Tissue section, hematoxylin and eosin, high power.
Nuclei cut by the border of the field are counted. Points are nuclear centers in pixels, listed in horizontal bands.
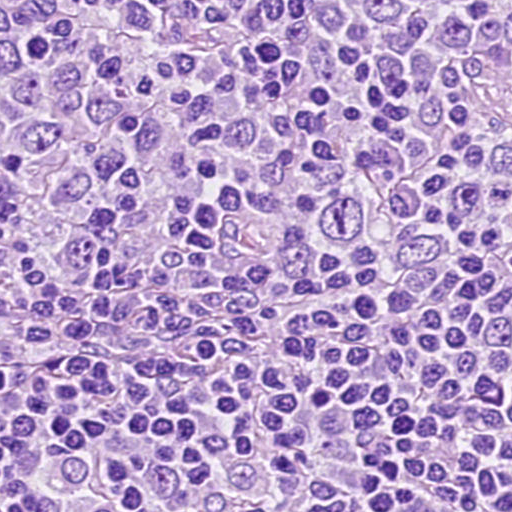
The field holds 277 nuclei.
Nuclei:
(3, 21); (8, 55); (19, 17); (36, 47); (45, 5); (63, 27); (90, 1); (96, 52); (138, 14); (155, 1)
(175, 31); (184, 63); (185, 10); (214, 15); (236, 3); (246, 54); (255, 21); (267, 51); (273, 8); (295, 7)
(296, 32); (321, 61); (331, 18); (348, 54); (356, 30); (381, 9); (398, 41); (415, 25); (419, 63); (456, 35)
(476, 8); (490, 28); (499, 53); (508, 27); (25, 91); (68, 86); (102, 110); (110, 67); (128, 122); (144, 84)
(164, 69); (180, 96); (199, 104); (226, 82); (250, 91); (267, 75); (272, 87); (280, 124); (289, 70); (309, 121)
(319, 95); (351, 112); (362, 71); (374, 96); (379, 123); (389, 69); (394, 111); (400, 88); (421, 84); (431, 110)
(450, 76); (452, 96); (457, 113); (471, 66); (496, 124); (3, 188); (11, 161); (41, 136); (74, 187); (89, 147)
(108, 163); (129, 178); (147, 134); (179, 164); (205, 133); (206, 167); (240, 175); (244, 132); (271, 173); (284, 157)
(308, 166); (321, 149); (364, 159); (380, 155); (396, 133); (414, 146); (433, 184); (446, 161); (459, 140); (472, 155)
(498, 157); (5, 210); (19, 245); (81, 251); (102, 222); (128, 202); (134, 218); (178, 226); (183, 203); (199, 239)
(206, 215); (228, 249); (229, 198); (230, 229); (261, 200); (294, 233); (304, 203); (341, 218); (362, 255); (398, 205)
(406, 231); (418, 251); (433, 213); (452, 220); (464, 197); (467, 237); (488, 236); (500, 193); (5, 307); (20, 302)
(26, 263); (35, 276); (43, 308); (50, 290); (66, 302); (101, 305); (102, 256); (102, 278); (120, 311); (125, 274)
(149, 316); (160, 277); (167, 302); (171, 258); (197, 259); (199, 310); (203, 278); (212, 298); (235, 282); (241, 301)
(257, 273); (267, 312); (279, 287); (295, 259); (303, 285); (316, 288); (322, 316); (327, 262); (337, 279); (365, 275)
(365, 306); (398, 300); (420, 278); (431, 318); (437, 294); (450, 279); (460, 311); (467, 290); (470, 264); (486, 279)
(498, 300); (1, 379); (5, 350); (17, 377); (36, 333); (54, 363); (77, 364); (78, 328); (94, 349); (99, 369)
(104, 328); (144, 366); (164, 366); (177, 321); (206, 348); (208, 330); (233, 344); (242, 370); (243, 324); (272, 379)
(292, 345); (298, 323); (301, 381); (308, 349); (332, 354); (337, 376); (355, 332); (356, 355); (393, 361); (399, 334)
(412, 355); (428, 342); (431, 374); (454, 337); (465, 361); (474, 323); (497, 332); (497, 359); (9, 442); (23, 425)
(36, 404); (39, 384); (59, 424); (64, 391); (74, 439); (92, 427); (97, 386); (112, 414); (137, 391); (138, 422)
(151, 409); (162, 425); (166, 385); (178, 404); (184, 428); (215, 442); (221, 385); (226, 404); (242, 444); (244, 389)
(272, 420); (282, 440); (284, 402); (297, 434); (320, 397); (333, 420); (354, 392); (364, 439); (365, 417); (380, 394)
(396, 406); (402, 424); (403, 443); (426, 426); (444, 409); (447, 432); (449, 388); (470, 413); (483, 384); (483, 443)
(491, 417); (509, 412); (14, 507); (16, 487); (29, 501); (43, 504); (56, 449); (74, 469); (101, 510); (115, 470)
(131, 497); (136, 461); (163, 480); (164, 453); (191, 454); (199, 473); (214, 502); (242, 475); (283, 464); (288, 484)
(322, 490); (328, 507); (370, 459); (370, 482); (380, 502); (388, 469); (404, 495); (413, 466); (436, 472); (446, 492)
(464, 481); (466, 502); (468, 461); (486, 482); (503, 502); (504, 478); (506, 450)